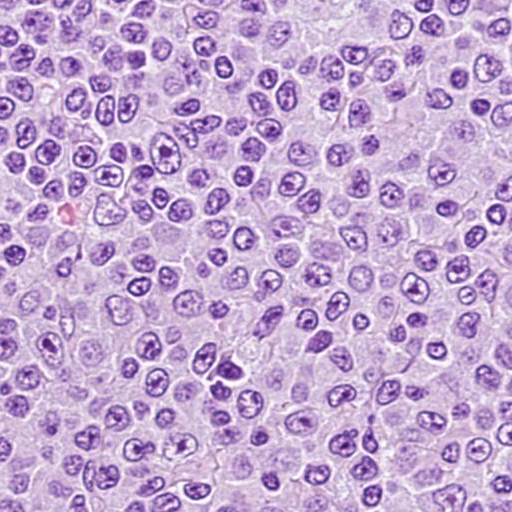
Tissue section, hematoxylin and eosin, high power.
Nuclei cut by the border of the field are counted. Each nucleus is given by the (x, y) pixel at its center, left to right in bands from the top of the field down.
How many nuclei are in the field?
The field holds 234 nuclei.
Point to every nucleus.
(7, 3); (7, 35); (21, 56); (35, 1); (35, 21); (40, 38); (60, 2); (68, 29); (81, 8); (96, 43)
(104, 17); (113, 57); (133, 31); (135, 58); (143, 8); (160, 48); (183, 62); (203, 45); (205, 18); (210, 1)
(248, 27); (253, 5); (277, 33); (288, 62); (353, 53); (399, 24); (413, 55); (422, 4); (431, 24); (456, 5)
(461, 42); (498, 27); (5, 107); (19, 87); (44, 66); (55, 125); (69, 65); (75, 98); (85, 111); (99, 82)
(105, 110); (127, 107); (133, 80); (172, 84); (187, 107); (192, 76); (205, 123); (223, 67); (235, 86); (235, 124)
(258, 102); (267, 78); (268, 127); (286, 95); (307, 64); (329, 99); (331, 67); (354, 77); (357, 113); (383, 68)
(393, 90); (437, 98); (458, 77); (479, 105); (486, 67); (502, 114); (505, 86); (2, 134); (14, 161); (24, 132)
(35, 174); (47, 151); (53, 189); (75, 183); (83, 134); (84, 156); (107, 174); (117, 152); (135, 151); (142, 171)
(164, 153); (185, 134); (198, 177); (215, 148); (242, 175); (252, 148); (261, 189); (291, 183); (301, 153); (339, 154)
(358, 184); (369, 144); (409, 161); (440, 172); (462, 129); (504, 190); (4, 232); (13, 206); (14, 254); (37, 212)
(37, 234); (65, 239); (66, 213); (102, 252); (107, 210); (141, 209); (159, 198); (179, 210); (216, 201); (216, 227)
(243, 238); (285, 225); (285, 255); (309, 201); (325, 250); (338, 205); (353, 236); (387, 233); (390, 193); (415, 199)
(446, 207); (475, 236); (495, 214); (9, 287); (29, 300); (49, 312); (63, 268); (117, 271); (118, 309); (139, 285)
(143, 262); (166, 277); (187, 302); (202, 269); (217, 256); (217, 308); (235, 278); (270, 280); (307, 319); (317, 274)
(336, 305); (359, 277); (386, 306); (414, 288); (416, 319); (425, 259); (457, 269); (466, 294); (486, 284); (6, 325)
(6, 347); (29, 377); (50, 348); (65, 373); (66, 325); (90, 352); (129, 367); (147, 345); (156, 382); (172, 334)
(177, 352); (203, 358); (229, 370); (268, 321); (274, 378); (319, 340); (340, 357); (359, 321); (373, 374); (397, 333)
(413, 346); (435, 349); (467, 323); (469, 356); (487, 376); (503, 356); (4, 388); (17, 406); (49, 422); (76, 392)
(87, 437); (97, 404); (116, 417); (139, 407); (165, 416); (179, 445); (184, 390); (219, 390); (219, 418); (227, 435)
(249, 403); (258, 437); (298, 392); (300, 421); (340, 394); (343, 443); (369, 441); (388, 391); (414, 392); (414, 434)
(430, 420); (460, 409); (483, 418); (504, 409); (505, 433); (4, 449); (10, 506); (18, 482); (46, 451); (58, 488)
(72, 463); (78, 504); (88, 475); (107, 476); (135, 506); (136, 449); (151, 486); (165, 503); (196, 490); (226, 508)
(240, 465); (270, 481); (315, 502); (317, 474); (364, 468); (371, 495); (403, 459); (428, 475); (450, 451); (450, 497)
(475, 507); (477, 449); (501, 483); (501, 506)